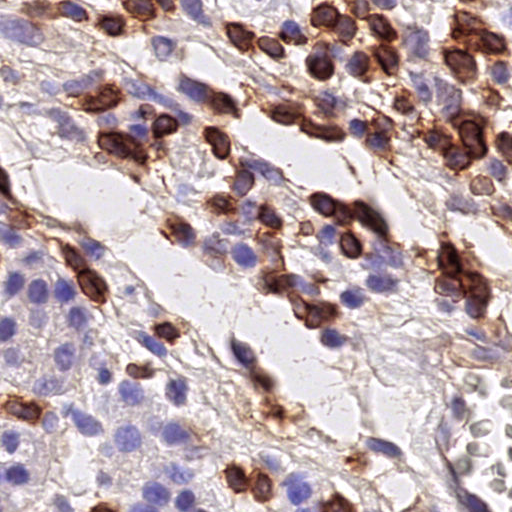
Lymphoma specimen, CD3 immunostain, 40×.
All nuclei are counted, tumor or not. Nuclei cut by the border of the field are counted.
About 44% of the roughly 140 nuclei counted are positive.